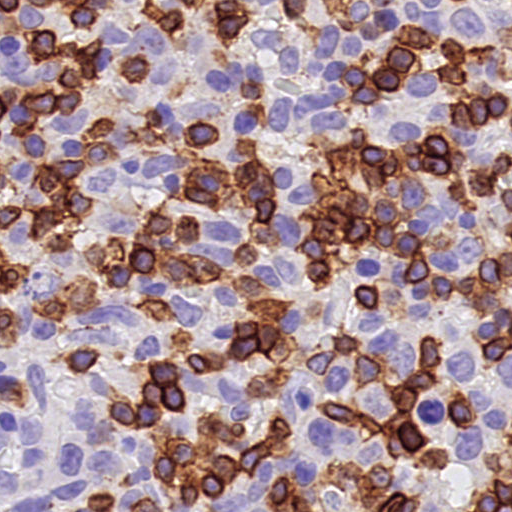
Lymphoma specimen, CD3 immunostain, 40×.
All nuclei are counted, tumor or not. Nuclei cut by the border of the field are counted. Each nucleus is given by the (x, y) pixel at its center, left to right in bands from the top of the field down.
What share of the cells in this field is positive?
48%: 114 of 239.
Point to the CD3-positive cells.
(8, 4), (40, 2), (44, 43), (83, 17), (90, 47), (170, 19), (226, 6), (230, 25), (293, 6), (399, 59)
(413, 37), (452, 52), (1, 107), (41, 101), (69, 79), (69, 101), (88, 69), (134, 68), (249, 91), (353, 76)
(364, 94), (385, 79), (451, 75), (461, 116), (478, 109), (496, 104), (47, 179), (71, 168), (99, 128), (201, 133)
(208, 182), (245, 146), (246, 174), (358, 137), (372, 154), (389, 166), (410, 147), (412, 163), (435, 164), (436, 144)
(500, 164), (8, 215), (41, 223), (78, 202), (158, 223), (187, 228), (199, 196), (244, 255), (263, 208), (312, 248)
(322, 228), (356, 229), (358, 203), (384, 210), (384, 235), (405, 243), (507, 199), (10, 276), (50, 309), (121, 275)
(143, 258), (155, 307), (176, 269), (201, 268), (246, 285), (268, 308), (316, 269), (366, 295), (416, 270), (440, 285)
(466, 284), (488, 270), (505, 264), (4, 321), (81, 360), (163, 373), (196, 362), (242, 347), (245, 328), (267, 337)
(279, 350), (319, 362), (345, 344), (366, 369), (420, 380), (430, 351), (497, 347), (122, 413), (147, 415), (151, 393)
(172, 398), (237, 429), (280, 428), (338, 412), (393, 446), (403, 399), (409, 436), (459, 411), (99, 500), (145, 506)
(165, 469), (183, 453), (188, 494), (211, 485), (223, 467), (253, 456), (278, 492), (379, 477), (392, 503), (408, 506)
(434, 458), (487, 504), (503, 491), (504, 508)
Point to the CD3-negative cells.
(8, 45), (17, 63), (29, 17), (102, 58), (114, 34), (148, 39), (265, 38), (288, 59), (326, 41), (351, 45)
(358, 11), (369, 31), (381, 2), (385, 19), (411, 10), (429, 2), (430, 22), (466, 21), (18, 114), (25, 77)
(50, 70), (70, 121), (162, 115), (163, 73), (216, 80), (234, 72), (244, 122), (253, 72), (278, 114), (286, 86)
(318, 100), (326, 121), (333, 69), (420, 84), (491, 67), (1, 179), (22, 171), (33, 143), (71, 147), (96, 153)
(102, 179), (131, 166), (156, 165), (170, 182), (174, 128), (281, 177), (392, 188), (404, 130), (411, 191), (461, 135)
(18, 232), (94, 255), (123, 226), (165, 241), (214, 252), (220, 229), (255, 193), (286, 229), (301, 195), (417, 226)
(429, 212), (448, 205), (467, 220), (469, 249), (40, 285), (109, 315), (155, 289), (185, 309), (225, 295), (266, 274)
(286, 269), (367, 267), (398, 274), (418, 309), (420, 290), (443, 259), (500, 316), (2, 365), (5, 382), (36, 383)
(43, 329), (93, 335), (146, 347), (192, 381), (223, 331), (289, 321), (335, 378), (370, 323), (382, 341), (401, 359)
(459, 365), (485, 330), (505, 370), (7, 421), (31, 430), (81, 414), (98, 385), (101, 433), (128, 443), (227, 391)
(239, 411), (302, 399), (321, 434), (346, 436), (377, 401), (430, 410), (469, 442), (478, 399), (494, 419), (31, 455)
(32, 504), (70, 459), (70, 489), (83, 509), (103, 462), (129, 496), (140, 474), (144, 455), (151, 492), (232, 503)
(256, 490), (264, 472), (304, 472), (331, 498), (369, 454)